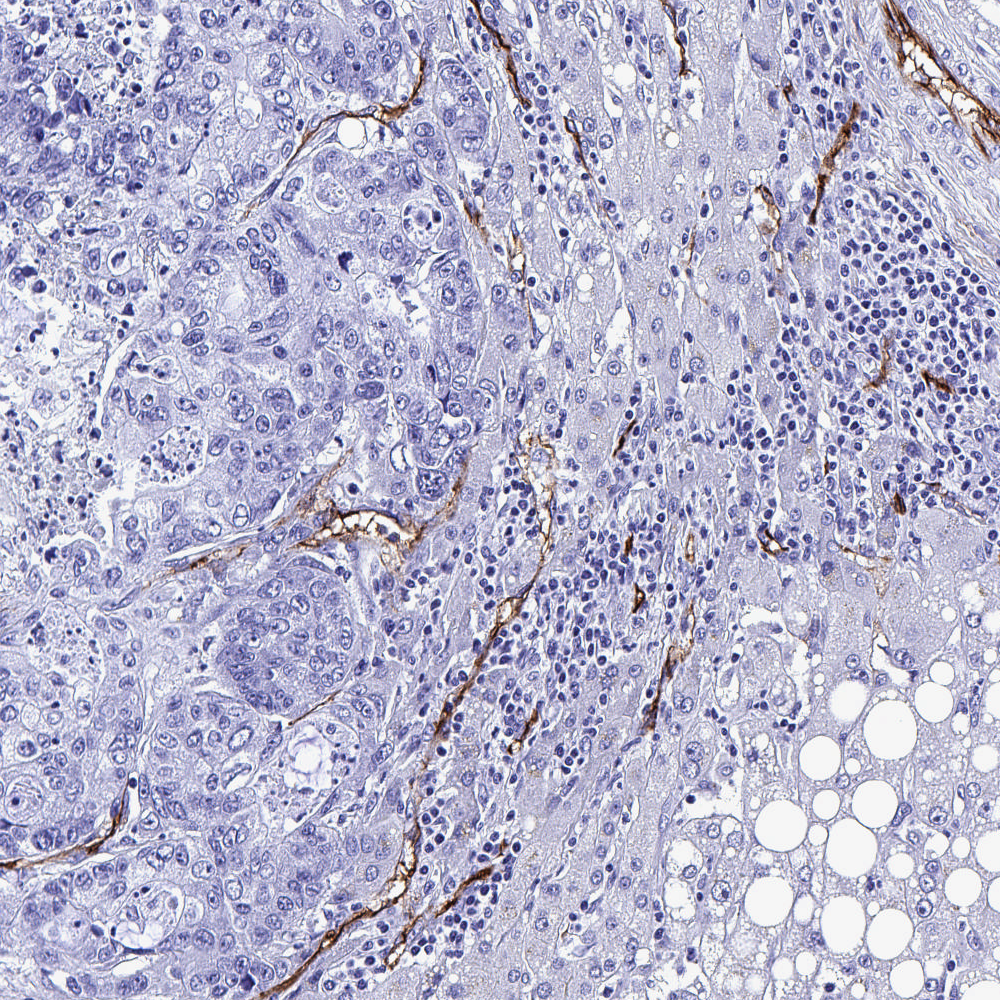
CD34 immunohistochemistry of colorectal cancer; the field is about 0.5 mm wide.
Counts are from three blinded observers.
The field holds about 29 CD34-positive vessels, or roughly 120 per mm². The observers' counts ran from 27 to 31.